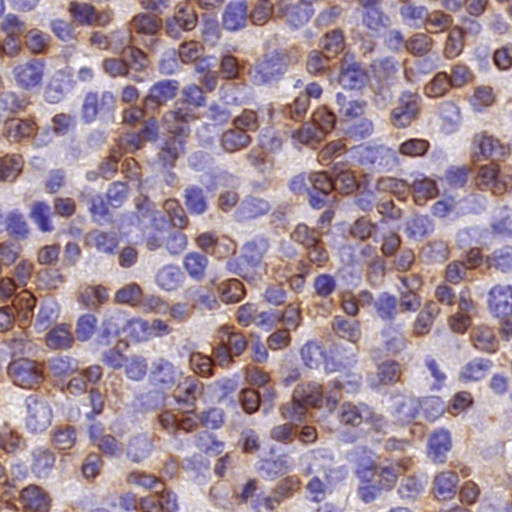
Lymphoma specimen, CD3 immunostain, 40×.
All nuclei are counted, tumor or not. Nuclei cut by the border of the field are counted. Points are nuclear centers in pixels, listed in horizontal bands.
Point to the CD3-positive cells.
(12, 44) (35, 40) (82, 12) (100, 40) (134, 57) (145, 23) (154, 5) (171, 28) (185, 15) (189, 50)
(209, 3) (261, 12) (316, 63) (327, 14) (331, 42) (418, 44) (438, 22) (454, 43) (474, 6) (502, 58)
(60, 122) (114, 67) (128, 94) (132, 116) (149, 106) (174, 123) (184, 106) (210, 80) (229, 66) (246, 120)
(299, 107) (324, 117) (405, 109) (436, 86) (461, 75) (484, 94) (10, 166) (18, 129) (108, 167) (130, 141)
(131, 169) (150, 129) (234, 140) (306, 132) (320, 180) (331, 151) (346, 182) (392, 186) (413, 146) (423, 190)
(490, 179) (491, 147) (9, 251) (48, 254) (65, 205) (143, 204) (155, 240) (175, 212) (206, 240) (224, 247)
(227, 200) (302, 235) (318, 255) (324, 218) (362, 227) (388, 208) (390, 245) (434, 252) (5, 318) (6, 287)
(23, 272) (24, 307) (48, 279) (94, 296) (127, 256) (129, 295) (154, 305) (181, 310) (231, 290) (246, 314)
(292, 315) (296, 282) (349, 307) (365, 298) (375, 272) (404, 259) (410, 300) (413, 280) (425, 317) (445, 295)
(455, 272) (471, 257) (25, 372) (59, 337) (93, 372) (160, 326) (201, 364) (223, 355) (237, 342) (256, 375)
(279, 339) (345, 327) (389, 371) (459, 321) (483, 338) (504, 329) (63, 437) (76, 386) (95, 400) (177, 420)
(188, 390) (248, 440) (249, 399) (284, 432) (306, 396) (308, 433) (333, 394) (349, 414) (458, 402) (34, 498)
(92, 465) (128, 500) (146, 480) (151, 503) (169, 468) (220, 466) (249, 489) (284, 488) (388, 477) (469, 492)
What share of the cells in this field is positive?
58% (130 positive).